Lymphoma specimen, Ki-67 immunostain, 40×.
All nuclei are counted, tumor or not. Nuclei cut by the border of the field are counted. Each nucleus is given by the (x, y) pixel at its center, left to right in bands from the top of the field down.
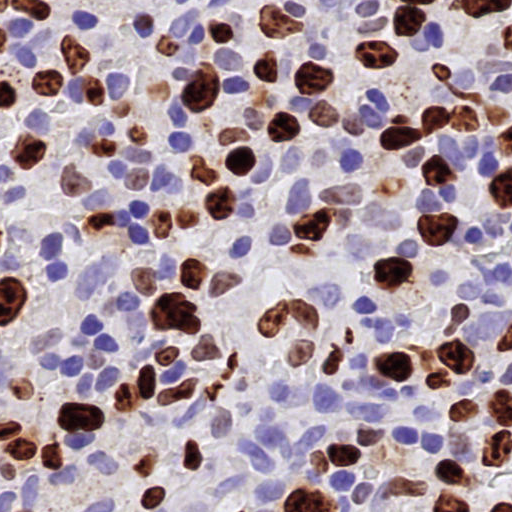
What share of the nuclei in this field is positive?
48%: 107 of 221.
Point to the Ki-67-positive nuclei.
(1, 37); (2, 4); (31, 7); (73, 54); (142, 24); (166, 44); (220, 31); (276, 21); (294, 9); (366, 8)
(372, 25); (375, 53); (407, 19); (418, 1); (483, 6); (507, 37); (6, 94); (46, 81); (93, 89); (121, 108)
(158, 91); (201, 89); (254, 117); (266, 66); (283, 126); (312, 77); (323, 114); (353, 123); (399, 119); (434, 119)
(440, 70); (464, 118); (494, 66); (496, 113); (27, 150); (74, 181); (104, 147); (137, 135); (137, 154); (137, 178)
(202, 169); (232, 134); (239, 160); (389, 186); (399, 137); (414, 155); (443, 162); (502, 188); (506, 142); (100, 219)
(161, 223); (186, 217); (220, 202); (299, 249); (312, 224); (342, 194); (436, 227); (10, 298); (108, 305); (144, 279)
(174, 313); (191, 273); (222, 282); (273, 318); (304, 313); (391, 271); (455, 318); (45, 340); (94, 358); (146, 382)
(167, 354); (206, 348); (230, 366); (300, 351); (332, 358); (348, 335); (394, 366); (437, 378); (455, 355); (505, 340)
(9, 429); (21, 388); (79, 416); (125, 397); (178, 390); (213, 389); (220, 422); (240, 384); (368, 435); (461, 447)
(462, 410); (497, 447); (501, 405); (8, 469); (21, 448); (51, 455); (144, 465); (152, 497); (191, 454); (308, 501)
(319, 460); (343, 454); (362, 491); (406, 486); (449, 504); (451, 471); (502, 507)
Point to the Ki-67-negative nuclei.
(19, 26); (25, 57); (39, 38); (83, 19); (180, 1); (183, 22); (185, 54); (196, 34); (217, 2); (227, 58)
(317, 50); (328, 2); (418, 41); (434, 34); (37, 120); (74, 89); (116, 85); (176, 112); (181, 73); (234, 84)
(299, 103); (370, 116); (377, 98); (463, 78); (502, 83); (4, 172); (84, 136); (106, 128); (117, 167); (160, 176)
(174, 186); (180, 140); (262, 169); (290, 160); (318, 159); (350, 161); (469, 145); (488, 164); (13, 192); (20, 234)
(51, 245); (72, 231); (97, 199); (122, 216); (137, 207); (137, 234); (241, 246); (244, 192); (245, 209); (279, 233)
(299, 196); (356, 245); (381, 216); (408, 247); (427, 201); (448, 193); (473, 234); (494, 223); (8, 263); (56, 270)
(95, 274); (127, 300); (166, 267); (326, 295); (364, 305); (401, 319); (438, 276); (468, 290); (484, 271); (492, 297)
(503, 270); (49, 360); (72, 365); (79, 340); (84, 382); (91, 323); (105, 342); (106, 378); (136, 324); (174, 372)
(358, 362); (365, 321); (377, 381); (384, 329); (484, 376); (486, 326); (506, 375); (79, 439); (192, 409); (243, 408)
(267, 412); (275, 437); (278, 390); (308, 439); (326, 397); (346, 384); (368, 410); (389, 393); (405, 434); (408, 390)
(425, 412); (431, 441); (464, 387); (6, 500); (29, 490); (63, 476); (102, 462); (102, 505); (230, 483); (255, 454)
(270, 490); (312, 476); (342, 479); (344, 503)